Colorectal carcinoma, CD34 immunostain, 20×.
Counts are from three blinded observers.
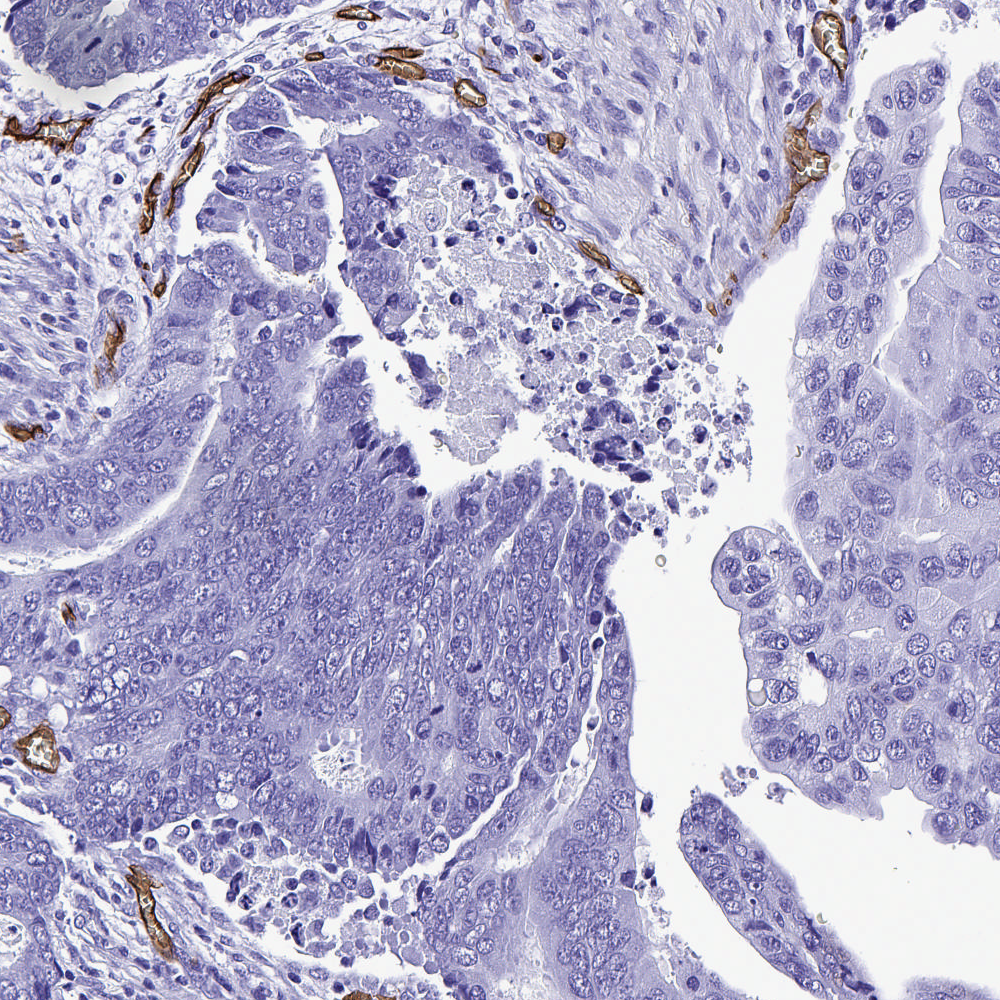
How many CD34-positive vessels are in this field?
About 23 (median of the three counts; range 21 to 24).